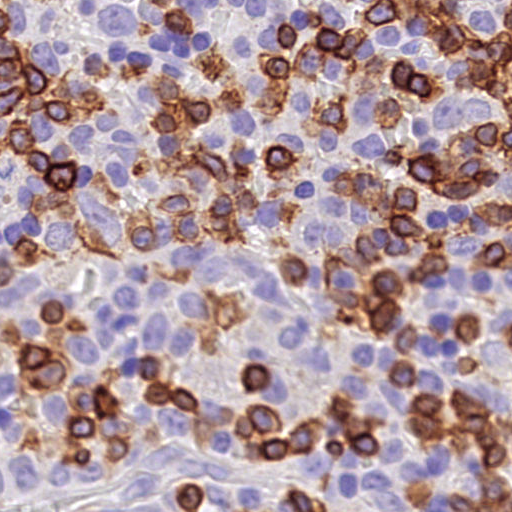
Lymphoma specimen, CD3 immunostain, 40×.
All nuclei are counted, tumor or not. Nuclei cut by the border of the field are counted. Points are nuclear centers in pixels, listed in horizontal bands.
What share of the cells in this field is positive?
43% (113 positive).
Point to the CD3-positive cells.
(2, 21), (6, 49), (162, 2), (178, 22), (286, 36), (308, 61), (315, 21), (327, 39), (345, 47), (381, 11)
(448, 4), (450, 37), (496, 50), (508, 19), (3, 69), (4, 84), (9, 99), (34, 79), (35, 103), (56, 109)
(164, 122), (167, 88), (197, 109), (212, 66), (230, 99), (269, 106), (276, 67), (278, 88), (332, 114), (374, 64)
(387, 111), (401, 74), (419, 84), (479, 70), (495, 88), (21, 140), (38, 160), (61, 175), (194, 176), (210, 164)
(278, 157), (343, 186), (365, 181), (392, 157), (421, 171), (456, 190), (468, 145), (469, 166), (486, 177), (487, 133)
(507, 138), (25, 247), (51, 200), (91, 238), (141, 236), (175, 204), (188, 226), (219, 225), (222, 205), (245, 201)
(359, 255), (384, 208), (396, 247), (403, 225), (404, 198), (493, 253), (505, 214), (4, 271), (52, 312), (225, 312)
(293, 270), (344, 298), (362, 319), (372, 301), (384, 315), (386, 283), (434, 264), (10, 335), (33, 356), (46, 374)
(75, 324), (149, 367), (255, 377), (401, 374), (406, 340), (466, 364), (467, 328), (81, 426), (105, 404), (157, 392)
(183, 399), (225, 414), (243, 426), (263, 418), (301, 440), (355, 426), (364, 444), (425, 404), (425, 425), (466, 406)
(472, 424), (486, 440), (83, 454), (117, 448), (190, 497), (275, 448), (300, 500), (317, 505), (334, 448), (418, 494)
(459, 503), (493, 490), (494, 455)